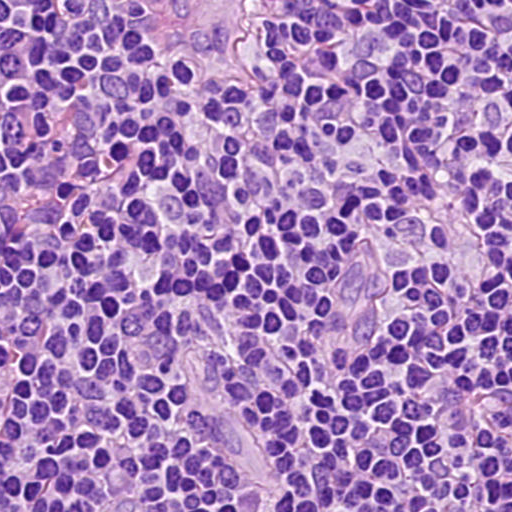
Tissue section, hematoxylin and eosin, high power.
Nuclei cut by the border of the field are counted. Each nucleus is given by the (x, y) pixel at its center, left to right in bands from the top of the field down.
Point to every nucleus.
(3, 11), (9, 37), (18, 20), (36, 51), (37, 22), (40, 5), (50, 20), (58, 56), (59, 30), (73, 5)
(75, 42), (83, 26), (87, 61), (93, 42), (98, 10), (110, 63), (113, 29), (130, 39), (135, 9), (140, 53)
(144, 22), (179, 7), (199, 41), (220, 35), (270, 32), (275, 54), (283, 29), (289, 5), (299, 33), (304, 14)
(321, 9), (322, 34), (325, 58), (330, 20), (352, 15), (358, 0), (363, 46), (373, 17), (394, 28), (401, 10)
(407, 39), (414, 23), (414, 56), (418, 3), (427, 39), (428, 18), (433, 60), (444, 28), (459, 35), (464, 58)
(465, 7), (476, 38), (478, 3), (490, 53), (495, 1), (501, 24), (504, 61), (9, 64), (18, 93), (38, 100)
(40, 124), (44, 79), (65, 91), (70, 74), (83, 101), (83, 123), (102, 110), (113, 86), (122, 106), (133, 81)
(145, 90), (146, 113), (162, 85), (165, 125), (181, 72), (182, 107), (211, 85), (213, 109), (231, 115), (233, 95)
(258, 72), (267, 91), (267, 122), (286, 69), (288, 113), (293, 84), (303, 111), (311, 68), (312, 95), (329, 109)
(334, 91), (354, 85), (363, 69), (366, 122), (371, 108), (374, 89), (390, 106), (396, 65), (398, 92), (399, 121)
(412, 81), (412, 105), (423, 111), (435, 89), (440, 121), (449, 73), (480, 66), (491, 83), (492, 115), (508, 97)
(2, 163), (11, 180), (12, 128), (23, 153), (28, 176), (45, 177), (56, 145), (57, 165), (65, 188), (80, 147)
(89, 167), (109, 132), (118, 151), (128, 128), (130, 183), (145, 162), (148, 133), (159, 172), (162, 147), (167, 160)
(175, 139), (180, 181), (191, 153), (209, 187), (211, 163), (227, 166), (231, 145), (250, 181), (262, 152), (266, 185)
(282, 140), (285, 158), (303, 149), (328, 129), (329, 164), (342, 190), (344, 133), (386, 176), (388, 129), (410, 158)
(410, 183), (420, 134), (425, 186), (427, 155), (455, 153), (459, 176), (466, 142), (479, 177), (489, 141), (495, 187)
(508, 190), (509, 143), (7, 216), (16, 236), (26, 250), (46, 212), (48, 239), (66, 231), (80, 202), (84, 242)
(97, 217), (106, 228), (109, 201), (129, 233), (134, 207), (148, 218), (149, 241), (169, 241), (171, 206), (184, 241)
(189, 197), (194, 216), (201, 252), (222, 242), (240, 195), (252, 224), (268, 246), (269, 215), (276, 203), (286, 220)
(292, 237), (307, 252), (309, 225), (312, 197), (333, 251), (335, 226), (347, 241), (349, 205), (369, 192), (372, 211)
(390, 232), (392, 212), (397, 194), (437, 236), (469, 200), (485, 219), (495, 239), (500, 205), (505, 223), (4, 276)
(10, 296), (11, 257), (25, 277), (33, 302), (42, 283), (46, 257), (57, 296), (62, 260), (71, 308), (77, 285)
(78, 259), (91, 267), (96, 290), (109, 306), (113, 259), (116, 279), (128, 296), (143, 311), (145, 295), (162, 282)
(167, 259), (181, 286), (190, 267), (202, 280), (208, 317), (215, 291), (221, 266), (230, 279), (240, 262), (240, 301)
(252, 285), (263, 271), (269, 295), (281, 275), (287, 308), (292, 293), (308, 293), (314, 275), (321, 257), (322, 307)
(333, 270), (396, 257), (400, 279), (412, 292), (419, 275), (432, 298), (439, 271), (440, 317), (452, 303), (460, 289)
(491, 282), (496, 256), (498, 298), (508, 265), (2, 355), (12, 327), (20, 342), (27, 363), (30, 324), (46, 371)
(56, 343), (64, 378), (73, 330), (87, 358), (94, 328), (105, 368), (109, 344), (124, 365), (131, 327), (149, 382)
(161, 344), (163, 321), (165, 364), (183, 323), (211, 363), (228, 375), (246, 342), (250, 320), (255, 356), (271, 322)
(289, 351), (303, 373), (306, 348), (315, 327), (317, 369), (335, 321), (338, 357), (359, 365), (372, 379), (378, 346)
(397, 328), (397, 354), (416, 375), (417, 327), (433, 359), (435, 341), (455, 334), (455, 356), (463, 382), (470, 365)
(471, 321), (484, 378), (488, 346), (489, 320), (499, 361), (501, 377), (508, 326), (508, 344), (11, 428), (18, 408)
(22, 388), (38, 411), (45, 390), (50, 430), (58, 400), (60, 445), (74, 415), (87, 440), (89, 388), (103, 418)
(119, 386), (125, 407), (137, 426), (144, 401), (152, 433), (162, 408), (176, 394), (180, 447), (197, 423), (227, 435)
(238, 391), (250, 415), (264, 402), (266, 423), (274, 447), (278, 402), (281, 420), (288, 388), (289, 435), (304, 412)
(319, 436), (320, 398), (321, 416), (338, 424), (348, 385), (351, 402), (359, 429), (374, 395), (385, 410), (396, 387)
(399, 445), (400, 426), (411, 410), (424, 432), (425, 408), (449, 396), (456, 440), (457, 418), (484, 438), (499, 442)
(500, 418), (502, 395), (4, 449), (12, 484), (27, 453), (31, 489), (39, 505), (46, 468), (55, 506), (64, 482)
(68, 463), (80, 506), (82, 464), (84, 485), (100, 457), (125, 506), (130, 465), (149, 477), (150, 461), (152, 494)
(159, 449), (161, 507), (172, 477), (186, 484), (191, 500), (192, 464), (200, 509), (204, 454), (205, 477), (208, 496)
(217, 460), (223, 494), (227, 508), (228, 476), (248, 501), (284, 462), (284, 503), (298, 483), (304, 506), (322, 470)
(324, 496), (339, 449), (341, 480), (351, 499), (363, 459), (363, 488), (370, 508), (383, 496), (385, 468), (412, 457)
(417, 503), (426, 481), (431, 448), (437, 468), (441, 490), (457, 461), (460, 491), (489, 465), (493, 490), (504, 507)
(505, 451), (506, 490), (507, 464)
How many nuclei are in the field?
The field holds 433 nuclei.